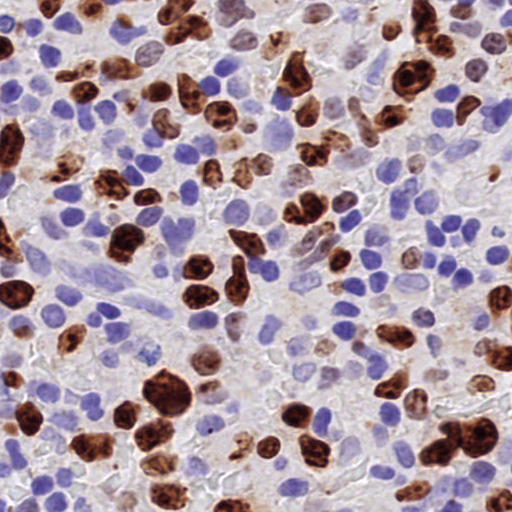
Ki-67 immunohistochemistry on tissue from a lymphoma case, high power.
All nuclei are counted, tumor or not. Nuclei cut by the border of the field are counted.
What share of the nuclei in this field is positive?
About 41%, of roughly 220 counted.